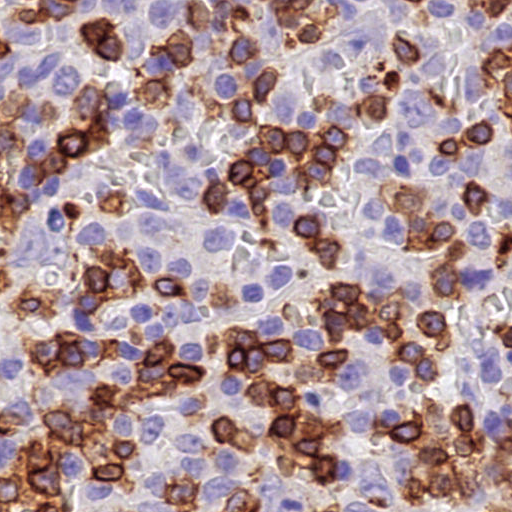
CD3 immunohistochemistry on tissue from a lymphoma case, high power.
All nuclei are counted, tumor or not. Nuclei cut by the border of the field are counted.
About 43% of the roughly 220 nuclei counted are positive.